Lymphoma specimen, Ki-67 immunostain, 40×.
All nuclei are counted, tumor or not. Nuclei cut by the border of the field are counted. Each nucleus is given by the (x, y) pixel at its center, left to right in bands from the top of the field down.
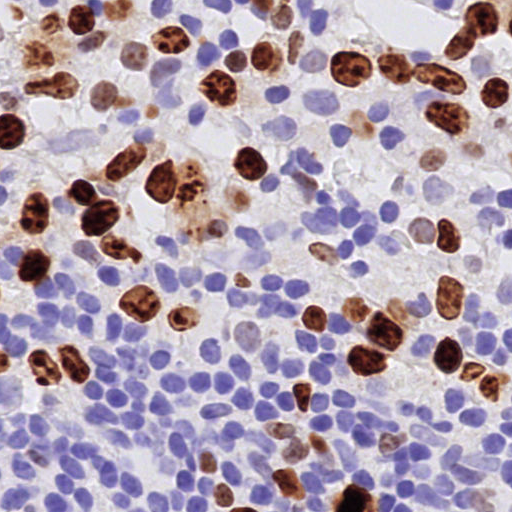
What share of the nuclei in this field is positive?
26% (62 positive).
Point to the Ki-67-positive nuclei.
(36, 55) (50, 22) (80, 19) (92, 41) (117, 8) (134, 56) (169, 39) (235, 60) (261, 56) (263, 3)
(283, 17) (294, 44) (459, 44) (482, 19) (53, 85) (102, 96) (164, 69) (219, 87) (349, 67) (394, 66)
(439, 76) (447, 116) (495, 93) (10, 130) (83, 191) (126, 161) (161, 181) (190, 190) (249, 163) (432, 158)
(35, 212) (99, 217) (119, 248) (217, 228) (322, 251) (420, 230) (447, 236) (28, 262) (140, 303) (183, 316)
(241, 280) (314, 317) (354, 309) (401, 314) (3, 361) (43, 366) (72, 362) (365, 360) (383, 331) (447, 355)
(472, 371) (279, 429) (301, 394) (318, 443) (388, 443) (490, 388) (206, 461) (223, 495) (240, 509) (290, 483)
(294, 451) (354, 499)